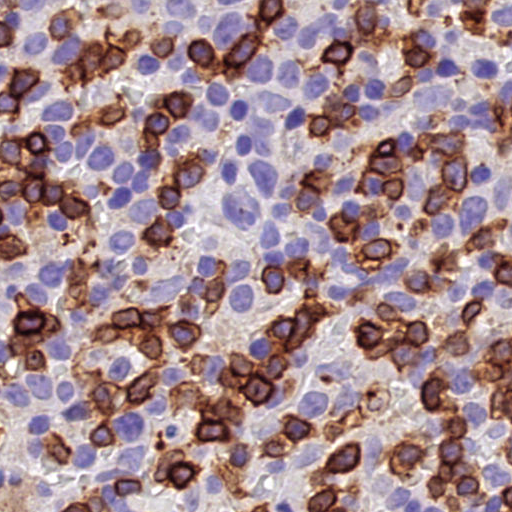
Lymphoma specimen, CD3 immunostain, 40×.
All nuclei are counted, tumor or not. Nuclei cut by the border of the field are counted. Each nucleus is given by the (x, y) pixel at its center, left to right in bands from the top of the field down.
Positive:
(4, 33) (59, 27) (89, 62) (112, 58) (162, 47) (200, 52) (242, 50) (270, 8) (337, 53) (365, 18)
(413, 5) (417, 57) (474, 13) (7, 102) (23, 81) (112, 115) (156, 122) (175, 104) (319, 125) (348, 110)
(400, 86) (8, 187) (9, 151) (33, 189) (35, 142) (35, 165) (147, 140) (190, 175) (316, 181) (383, 164)
(385, 145) (392, 187) (423, 141) (447, 142) (454, 173) (11, 246) (53, 193) (73, 207) (157, 233) (168, 196)
(306, 199) (342, 227) (376, 248) (435, 199) (480, 237) (23, 303) (125, 317) (151, 319) (215, 290) (273, 279)
(385, 313) (469, 311) (504, 273) (29, 323) (34, 359) (51, 322) (106, 333) (152, 346) (183, 335) (240, 364)
(275, 366) (283, 327) (299, 330) (368, 334) (386, 345) (404, 353) (416, 332) (458, 344) (487, 371) (501, 349)
(102, 435) (105, 397) (141, 387) (209, 430) (227, 410) (256, 389) (278, 445) (296, 429) (431, 392) (458, 427)
(497, 404) (60, 453) (77, 507) (95, 503) (127, 486) (167, 462) (181, 474) (239, 454) (322, 500) (344, 458)
(409, 454) (434, 487) (445, 471) (451, 452) (467, 486) (507, 496) (508, 450)
40% of the counted nuclei are positive (97 positive).